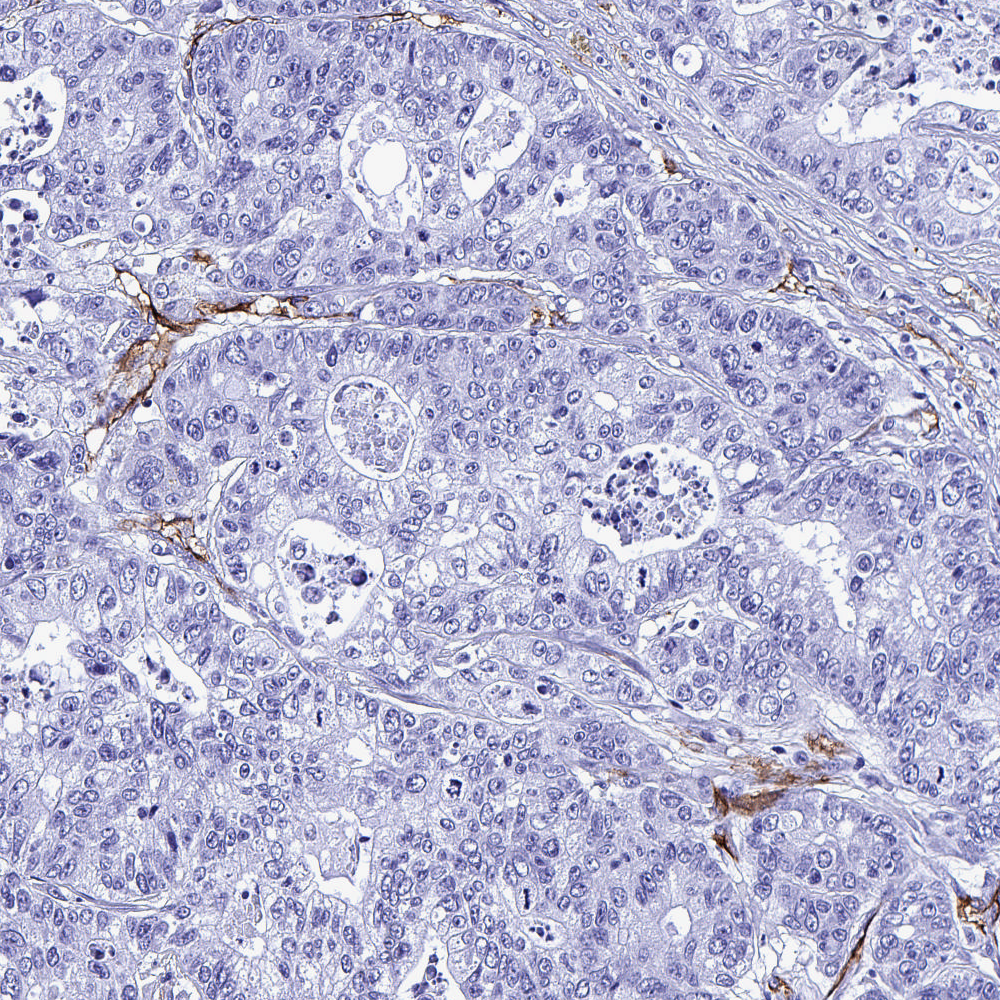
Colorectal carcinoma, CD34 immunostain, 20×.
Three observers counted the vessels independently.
Vessel count, median: 17
Range across observers: 9 to 17
Microvessel density: about 70 per mm²